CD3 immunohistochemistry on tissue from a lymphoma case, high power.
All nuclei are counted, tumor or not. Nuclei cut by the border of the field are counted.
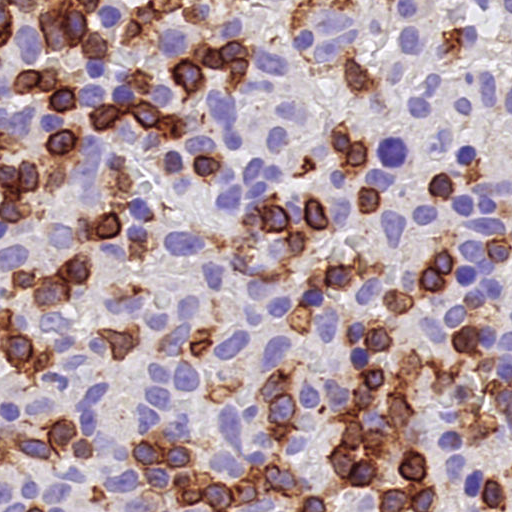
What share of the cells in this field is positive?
About 36%, of roughly 200 counted.